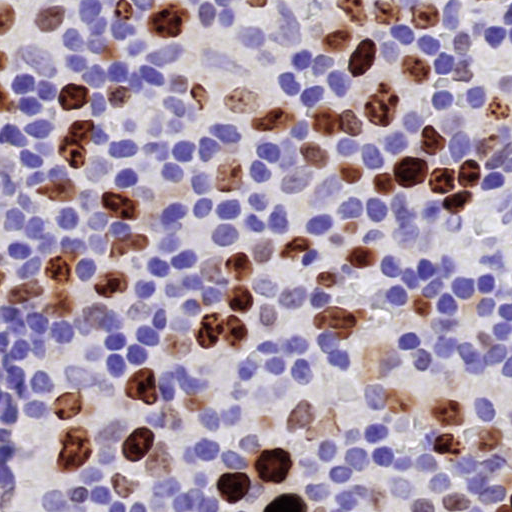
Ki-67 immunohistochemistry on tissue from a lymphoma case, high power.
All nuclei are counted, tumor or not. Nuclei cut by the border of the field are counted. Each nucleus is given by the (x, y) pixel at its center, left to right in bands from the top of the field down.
Positive:
(2, 60); (6, 17); (50, 17); (123, 9); (166, 20); (256, 2); (336, 40); (352, 10); (361, 58); (385, 11)
(423, 15); (461, 43); (4, 98); (72, 96); (117, 95); (177, 83); (198, 94); (241, 100); (273, 119); (325, 120)
(350, 122); (380, 104); (414, 67); (462, 72); (497, 109); (57, 190); (71, 152); (81, 129); (228, 175); (314, 153)
(349, 172); (383, 183); (410, 171); (430, 140); (441, 179); (468, 173); (484, 145); (117, 205); (128, 245); (263, 249)
(295, 246); (350, 226); (361, 255); (457, 200); (1, 276); (23, 291); (57, 269); (59, 302); (94, 314); (111, 282)
(212, 269); (239, 266); (239, 298); (266, 313); (325, 280); (334, 317); (421, 306); (176, 345); (208, 329); (233, 331)
(344, 333); (387, 361); (483, 338); (67, 405); (138, 443); (142, 386); (196, 400); (298, 415); (323, 426); (399, 399)
(444, 443); (447, 411); (488, 438); (73, 448); (122, 484); (159, 460); (233, 486); (273, 465); (285, 503); (422, 505)
(454, 501); (503, 507)
Ki-67-positive nuclei: 82 (28% of all counted)